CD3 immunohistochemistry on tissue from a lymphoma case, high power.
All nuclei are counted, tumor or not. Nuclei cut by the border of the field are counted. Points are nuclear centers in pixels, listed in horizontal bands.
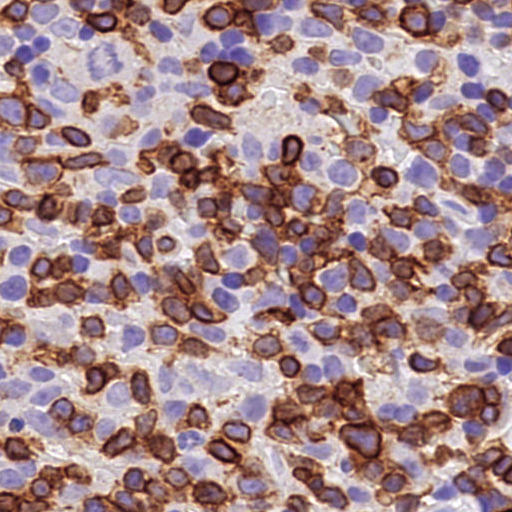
Positive:
(16, 11), (82, 3), (102, 21), (138, 15), (172, 4), (217, 17), (243, 18), (257, 3), (281, 42), (329, 12)
(357, 2), (370, 14), (411, 1), (415, 23), (482, 10), (12, 110), (14, 68), (37, 118), (90, 101), (209, 116)
(222, 71), (235, 93), (391, 99), (403, 85), (423, 91), (473, 123), (496, 98), (24, 145), (44, 170), (75, 135)
(83, 160), (166, 153), (182, 161), (190, 178), (256, 191), (273, 174), (291, 148), (383, 176), (417, 131), (434, 150)
(450, 129), (478, 146), (4, 215), (17, 199), (47, 207), (101, 216), (133, 196), (145, 246), (164, 243), (177, 200)
(206, 207), (254, 210), (265, 241), (273, 216), (298, 226), (322, 232), (333, 203), (379, 248), (399, 216), (424, 206)
(432, 249), (499, 254), (41, 267), (60, 265), (68, 291), (97, 293), (119, 286), (175, 309), (184, 282), (200, 310)
(206, 258), (306, 265), (311, 293), (360, 276), (376, 311), (398, 289), (402, 267), (461, 313), (464, 279), (474, 294)
(480, 314), (503, 317), (14, 335), (84, 354), (93, 325), (94, 380), (164, 334), (196, 347), (266, 344), (288, 365)
(324, 330), (361, 334), (388, 327), (422, 362), (429, 329), (505, 346), (15, 447), (63, 408), (81, 423), (118, 442)
(141, 387), (145, 422), (162, 447), (196, 416), (237, 430), (283, 431), (287, 412), (310, 392), (345, 391), (352, 413)
(361, 438), (413, 435), (433, 418), (465, 399), (489, 414), (492, 394), (8, 503), (33, 506), (40, 486), (51, 473)
(76, 473), (94, 505), (122, 497), (134, 479), (156, 489), (177, 477), (208, 493), (222, 450), (258, 504), (297, 503)
(301, 473), (315, 484), (333, 496), (373, 467), (393, 481), (406, 503), (465, 483), (476, 471), (488, 456), (491, 498)
(502, 464), (508, 477)
Negative:
(5, 44), (23, 31), (24, 54), (40, 42), (44, 12), (64, 26), (85, 33), (103, 2), (103, 60), (160, 31)
(208, 51), (222, 55), (230, 37), (242, 57), (264, 23), (284, 22), (290, 3), (314, 28), (343, 57), (366, 40)
(425, 59), (436, 20), (467, 63), (499, 40), (503, 19), (40, 74), (63, 90), (145, 92), (169, 65), (193, 89)
(304, 65), (310, 106), (364, 86), (378, 114), (441, 101), (472, 89), (486, 112), (5, 138), (53, 139), (112, 175)
(116, 156), (150, 138), (159, 185), (197, 136), (251, 147), (273, 153), (309, 160), (314, 139), (342, 172), (359, 150)
(421, 172), (459, 165), (463, 141), (494, 168), (506, 184), (19, 254), (40, 227), (83, 246), (84, 210), (107, 197)
(129, 214), (197, 230), (287, 254), (301, 195), (306, 244), (355, 211), (357, 240), (396, 239), (424, 228), (448, 224)
(453, 205), (478, 237), (487, 212), (13, 288), (79, 262), (141, 281), (224, 299), (232, 280), (236, 256), (270, 297)
(296, 305), (335, 277), (346, 302), (380, 271), (443, 292), (41, 373), (132, 337), (166, 377), (208, 332), (251, 370)
(298, 340), (311, 372), (332, 366), (455, 337), (474, 365), (489, 377), (503, 364), (15, 386), (15, 424), (41, 422)
(45, 395), (104, 427), (118, 393), (174, 408), (186, 437), (253, 407), (386, 411), (405, 413), (472, 427), (10, 479)
(27, 467), (251, 486), (345, 465), (358, 493), (410, 467), (443, 492)
55% of the counted nuclei are positive (142 of 258).